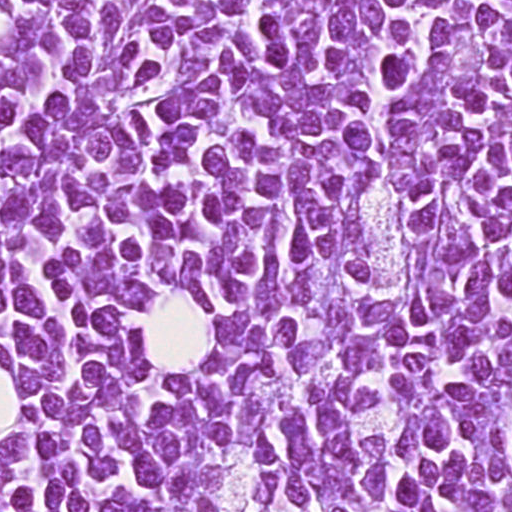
Tissue section, hematoxylin and eosin, high power.
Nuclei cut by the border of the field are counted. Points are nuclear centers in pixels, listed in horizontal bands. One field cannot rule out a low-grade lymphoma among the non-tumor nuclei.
Tumor nuclei:
(6, 7), (25, 32), (48, 42), (73, 4), (76, 25), (82, 60), (110, 18), (128, 53), (156, 14), (162, 36)
(180, 2), (183, 24), (204, 11), (208, 34), (225, 60), (231, 6), (243, 44), (268, 26), (276, 54), (305, 56)
(334, 58), (342, 24), (371, 15), (394, 2), (399, 30), (429, 3), (439, 33), (439, 60), (461, 10), (486, 17)
(495, 57), (506, 31), (7, 111), (13, 77), (55, 105), (85, 117), (139, 124), (146, 72), (170, 109), (205, 108)
(209, 85), (239, 76), (265, 103), (290, 77), (309, 123), (314, 94), (334, 118), (357, 100), (393, 71), (397, 107)
(470, 97), (498, 84), (500, 119), (16, 161), (35, 128), (48, 182), (55, 149), (68, 183), (97, 182), (98, 147)
(120, 136), (129, 163), (215, 160), (245, 144), (267, 184), (282, 128), (298, 175), (303, 147), (328, 148), (333, 187)
(356, 136), (371, 168), (403, 130), (419, 189), (428, 164), (455, 160), (460, 129), (481, 181), (498, 159), (15, 207)
(48, 225), (80, 200), (92, 233), (116, 212), (129, 250), (145, 197), (161, 228), (172, 199), (187, 230), (211, 209)
(231, 235), (252, 217), (299, 244), (319, 216), (325, 244), (422, 219), (458, 253), (475, 208), (493, 229), (2, 270)
(2, 301), (14, 270), (27, 301), (53, 268), (61, 289), (71, 258), (79, 315), (102, 260), (119, 290), (190, 262)
(199, 295), (215, 261), (231, 289), (243, 262), (269, 288), (300, 288), (357, 269), (377, 312), (417, 313), (439, 300)
(477, 308), (479, 277), (505, 282), (5, 359), (21, 336), (29, 380), (47, 358), (54, 330), (93, 372), (107, 321)
(115, 353), (135, 344), (140, 370), (217, 362), (231, 328), (240, 378), (254, 339), (287, 330), (298, 355), (359, 358)
(396, 335), (457, 342), (480, 366), (503, 327), (505, 358), (29, 413), (45, 445), (51, 404), (76, 407), (91, 436)
(108, 393), (125, 435), (160, 415), (167, 447), (176, 384), (209, 396), (220, 433), (296, 440), (315, 395), (327, 417)
(342, 389), (364, 399), (372, 446), (402, 385), (405, 442), (436, 432), (459, 391), (466, 429), (474, 409), (496, 440)
(5, 477), (14, 448), (22, 499), (54, 493), (73, 488), (101, 466), (120, 496), (139, 505), (147, 471), (180, 484)
(204, 504), (210, 477), (264, 451), (269, 481), (296, 490), (341, 450), (375, 481), (406, 492), (426, 504), (428, 472)
(452, 492), (475, 473), (478, 499), (496, 468), (506, 500)
Non-tumor nuclei:
(174, 147), (16, 242), (83, 346), (266, 364), (416, 356), (429, 339), (453, 466)
DLBCL.
195 of 202 nuclei (97%) belong to lymphoma cells.
The typical tumor nucleus covers about 1.6 times the area of a non-tumor nucleus.